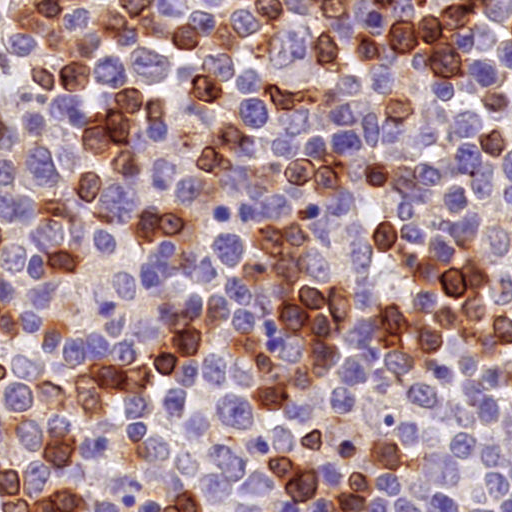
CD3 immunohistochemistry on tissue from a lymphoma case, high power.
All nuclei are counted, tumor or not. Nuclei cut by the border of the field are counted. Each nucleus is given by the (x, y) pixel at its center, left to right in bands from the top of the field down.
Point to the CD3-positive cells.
(26, 19) (48, 7) (54, 39) (83, 49) (111, 23) (134, 5) (185, 36) (224, 36) (268, 8) (325, 48)
(333, 7) (367, 49) (383, 3) (402, 35) (429, 28) (443, 59) (455, 16) (42, 76) (74, 75) (117, 125)
(129, 99) (155, 109) (206, 88) (284, 97) (398, 108) (493, 99) (2, 129) (88, 186) (94, 140) (126, 161)
(209, 159) (232, 136) (298, 171) (327, 177) (376, 174) (492, 142) (52, 207) (148, 223) (170, 222) (269, 239)
(293, 233) (385, 236) (63, 260) (254, 272) (288, 269) (293, 317) (311, 296) (338, 305) (394, 319) (426, 272)
(445, 317) (452, 282) (475, 275) (475, 306) (2, 371) (9, 323) (51, 340) (110, 377) (165, 362) (188, 339)
(262, 362) (301, 377) (320, 324) (321, 350) (429, 340) (489, 345) (503, 328) (50, 394) (87, 392) (272, 395)
(312, 439) (9, 482) (16, 506) (43, 506) (58, 453) (66, 500) (169, 509) (187, 502) (280, 465) (303, 485)
(346, 448) (349, 503) (358, 481) (389, 454)
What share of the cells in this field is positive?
37% (84 positive).